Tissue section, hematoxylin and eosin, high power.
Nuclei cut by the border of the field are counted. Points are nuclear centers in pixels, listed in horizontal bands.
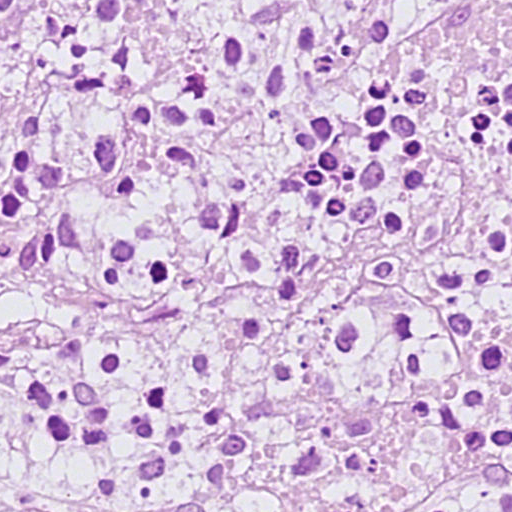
The field holds 115 nuclei.
Nuclei:
(4, 3); (51, 25); (67, 30); (78, 49); (107, 9); (120, 56); (232, 51); (267, 13); (305, 37); (323, 63)
(345, 50); (378, 31); (459, 15); (29, 125); (87, 83); (124, 81); (141, 114); (175, 114); (194, 84); (206, 116)
(274, 81); (320, 127); (374, 115); (376, 91); (402, 125); (413, 96); (417, 75); (457, 85); (480, 121); (486, 94)
(507, 92); (509, 118); (20, 160); (20, 186); (49, 175); (104, 152); (125, 184); (180, 154); (238, 184); (290, 185)
(305, 140); (312, 176); (327, 160); (348, 175); (371, 175); (377, 139); (412, 147); (412, 179); (476, 137); (509, 146)
(3, 249); (9, 204); (28, 253); (47, 246); (65, 230); (121, 250); (144, 232); (209, 216); (230, 222); (290, 255)
(313, 198); (335, 207); (365, 209); (392, 221); (496, 240); (110, 275); (157, 271); (188, 282); (250, 261); (287, 288)
(383, 269); (449, 280); (482, 276); (70, 348); (109, 362); (200, 362); (250, 327); (281, 371); (345, 337); (402, 326)
(412, 363); (460, 323); (491, 357); (39, 394); (57, 427); (62, 395); (83, 393); (93, 436); (97, 414); (135, 419)
(144, 430); (155, 396); (174, 447); (212, 415); (232, 444); (326, 431); (360, 426); (420, 408); (448, 416); (473, 398)
(474, 439); (501, 437); (26, 498); (106, 485); (144, 491); (150, 468); (189, 507); (214, 473); (306, 462); (351, 462)
(354, 500); (372, 465); (396, 492); (496, 473); (506, 502)